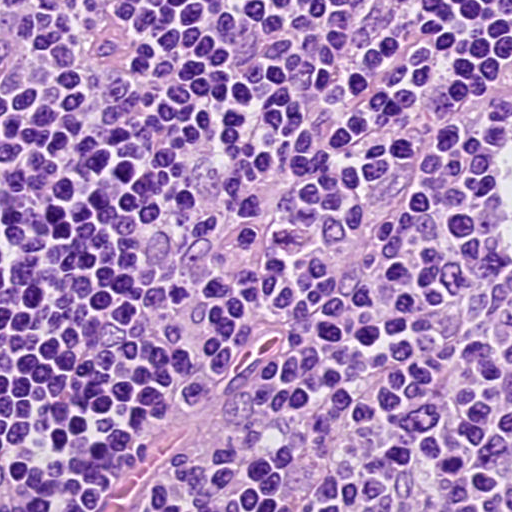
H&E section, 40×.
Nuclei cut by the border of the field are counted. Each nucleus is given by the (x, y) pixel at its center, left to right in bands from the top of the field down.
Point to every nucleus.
(3, 48) (11, 1) (26, 26) (41, 41) (42, 20) (48, 3) (53, 35) (62, 22) (62, 55) (70, 3)
(88, 23) (89, 4) (106, 48) (124, 11) (144, 19) (145, 50) (155, 1) (157, 27) (166, 14) (168, 39)
(176, 2) (190, 36) (191, 12) (203, 45) (213, 6) (219, 56) (224, 22) (254, 9) (271, 23) (277, 48)
(280, 2) (292, 61) (300, 22) (301, 2) (309, 42) (316, 7) (325, 55) (336, 39) (337, 1) (337, 19)
(352, 3) (360, 37) (372, 58) (388, 46) (420, 55) (430, 3) (431, 26) (444, 12) (445, 40) (457, 1)
(462, 46) (470, 9) (475, 32) (479, 48) (487, 13) (497, 28) (503, 46) (505, 6) (2, 106) (10, 81)
(11, 127) (24, 98) (43, 115) (51, 94) (67, 79) (72, 101) (72, 123) (111, 114) (116, 89) (129, 102)
(140, 64) (147, 98) (153, 121) (162, 68) (166, 111) (178, 94) (184, 112) (190, 69) (200, 85) (202, 119)
(219, 91) (220, 76) (233, 118) (240, 91) (255, 72) (273, 118) (275, 75) (277, 97) (291, 108) (292, 124)
(302, 76) (321, 78) (321, 118) (334, 93) (356, 83) (356, 124) (378, 100) (380, 119) (391, 108) (398, 75)
(401, 121) (403, 97) (420, 75) (440, 105) (458, 90) (462, 67) (477, 84) (489, 68) (498, 109) (9, 151)
(15, 179) (35, 136) (35, 158) (36, 180) (47, 167) (57, 142) (63, 188) (85, 144) (98, 159) (117, 135)
(124, 170) (131, 150) (142, 133) (142, 185) (162, 178) (163, 157) (176, 141) (176, 169) (190, 133) (229, 135)
(232, 151) (232, 185) (244, 168) (247, 149) (262, 160) (267, 137) (282, 152) (298, 164) (303, 140) (315, 160)
(326, 181) (339, 138) (350, 177) (373, 169) (376, 151) (401, 149) (430, 163) (433, 182) (447, 137) (453, 166)
(469, 181) (470, 144) (478, 164) (484, 185) (495, 135) (6, 199) (11, 217) (14, 233) (32, 244) (39, 226)
(54, 213) (57, 252) (60, 230) (82, 214) (85, 230) (98, 199) (98, 238) (107, 214) (107, 252) (125, 243)
(126, 225) (127, 201) (149, 213) (157, 248) (185, 199) (196, 250) (205, 226) (246, 235) (249, 206) (287, 201)
(288, 240) (306, 216) (308, 192) (330, 201) (332, 229) (353, 216) (384, 230) (392, 245) (404, 220) (419, 202)
(425, 223) (427, 254) (435, 197) (453, 196) (460, 224) (471, 248) (490, 242) (492, 201) (0, 279) (4, 316)
(10, 295) (20, 273) (30, 259) (31, 295) (40, 316) (64, 300) (68, 261) (79, 314) (82, 286) (86, 259)
(100, 299) (103, 275) (121, 283) (123, 312) (127, 259) (133, 293) (147, 275) (153, 296) (178, 293) (199, 312)
(214, 289) (215, 314) (235, 307) (246, 276) (248, 292) (269, 284) (274, 264) (283, 297) (298, 263) (302, 315)
(304, 281) (313, 296) (317, 269) (327, 284) (332, 306) (348, 283) (362, 296) (364, 317) (368, 260) (395, 270)
(404, 301) (428, 274) (434, 297) (451, 277) (477, 301) (491, 264) (497, 298) (5, 362) (15, 342) (20, 321)
(26, 363) (30, 341) (41, 372) (49, 347) (54, 321) (65, 360) (69, 337) (75, 383) (85, 367) (91, 331)
(98, 377) (105, 359) (112, 335) (121, 370) (129, 348) (136, 329) (141, 375) (158, 356) (163, 377) (172, 334)
(181, 361) (211, 346) (221, 359) (225, 327) (241, 335) (242, 360) (242, 377) (267, 345) (269, 371) (289, 369)
(294, 339) (308, 357) (328, 331) (330, 377) (341, 354) (354, 368) (367, 334) (379, 358) (394, 325) (396, 378)
(400, 349) (419, 373) (421, 325) (425, 341) (432, 362) (446, 351) (476, 351) (488, 368) (508, 354) (2, 425)
(3, 384) (5, 405) (17, 432) (20, 387) (22, 408) (38, 393) (41, 423) (56, 384) (58, 438) (59, 411)
(77, 424) (77, 444) (80, 401) (92, 390) (101, 404) (103, 424) (117, 438) (120, 408) (122, 390) (136, 416)
(148, 396) (158, 409) (192, 392) (238, 408) (251, 437) (261, 395) (279, 399) (297, 397) (319, 445) (321, 424)
(340, 398) (362, 412) (387, 398) (411, 389) (419, 419) (430, 447) (464, 395) (470, 431) (479, 410) (490, 391)
(506, 422) (507, 386) (1, 474) (18, 470) (34, 477) (38, 505) (49, 486) (54, 468) (72, 486) (72, 507)
(79, 464) (90, 498) (96, 477) (99, 449) (125, 460) (141, 452) (158, 496) (172, 508) (179, 459) (180, 474)
(195, 474) (200, 497) (223, 455) (223, 477) (231, 507) (247, 499) (258, 469) (266, 505) (269, 485) (282, 457)
(283, 509) (307, 507) (328, 489) (330, 509) (349, 493) (372, 488) (373, 464) (399, 453) (401, 485) (445, 483)
(451, 464) (456, 494) (466, 508) (482, 482) (491, 450) (493, 502) (508, 497)
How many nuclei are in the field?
The field holds 387 nuclei.